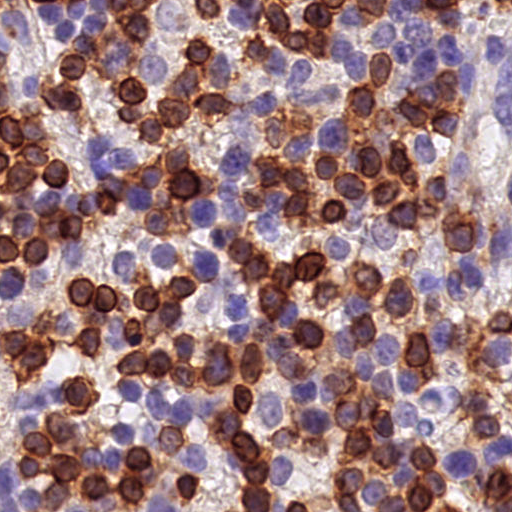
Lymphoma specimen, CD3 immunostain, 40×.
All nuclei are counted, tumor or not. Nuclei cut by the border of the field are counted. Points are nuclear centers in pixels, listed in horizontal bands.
59% of the counted nuclei are positive (130 of 221).
Positive:
(1, 58), (80, 43), (119, 4), (137, 26), (140, 4), (197, 51), (207, 6), (246, 13), (256, 49), (276, 61)
(277, 17), (297, 40), (317, 15), (333, 2), (371, 5), (439, 2), (448, 18), (2, 93), (68, 99), (72, 66)
(128, 113), (131, 90), (170, 111), (186, 81), (210, 103), (220, 71), (363, 100), (379, 68), (413, 113), (425, 95)
(445, 123), (447, 84), (2, 160), (10, 131), (19, 176), (32, 130), (34, 154), (55, 173), (115, 185), (150, 130)
(151, 176), (177, 158), (184, 185), (266, 169), (272, 131), (293, 178), (326, 166), (349, 186), (370, 161), (398, 161)
(408, 177), (437, 187), (7, 248), (23, 200), (23, 224), (35, 249), (51, 222), (71, 226), (88, 203), (105, 202)
(156, 221), (240, 249), (295, 203), (333, 210), (385, 193), (405, 214), (460, 236), (80, 291), (105, 299), (146, 298)
(170, 312), (182, 287), (256, 268), (272, 299), (283, 274), (309, 266), (323, 293), (366, 277), (399, 298), (14, 343)
(35, 356), (88, 339), (132, 330), (132, 363), (158, 362), (182, 372), (184, 346), (216, 365), (251, 363), (264, 331)
(280, 345), (288, 364), (308, 333), (339, 382), (363, 328), (416, 351), (501, 322), (36, 443), (59, 427), (76, 392)
(170, 439), (229, 422), (242, 398), (244, 445), (282, 436), (347, 414), (357, 442), (367, 406), (381, 422), (425, 427)
(487, 426), (29, 467), (56, 492), (64, 466), (95, 486), (131, 489), (138, 458), (147, 476), (185, 485), (256, 499)
(257, 473), (296, 507), (348, 505), (350, 481), (386, 455), (392, 505), (420, 496), (422, 457), (435, 481), (496, 485)
Negative:
(16, 23), (49, 13), (63, 31), (76, 7), (95, 24), (97, 2), (115, 56), (340, 49), (351, 17), (383, 35)
(397, 10), (404, 52), (414, 3), (419, 34), (449, 51), (494, 48), (29, 86), (152, 67), (264, 105), (299, 74)
(355, 65), (424, 64), (465, 76), (503, 108), (97, 145), (101, 168), (123, 158), (227, 190), (234, 159), (299, 146)
(332, 136), (424, 146), (460, 163), (46, 203), (71, 253), (72, 200), (139, 198), (163, 255), (203, 212), (232, 209)
(268, 226), (275, 200), (337, 247), (352, 219), (383, 231), (501, 243), (10, 283), (19, 313), (37, 276), (123, 262)
(204, 264), (206, 301), (238, 305), (288, 313), (357, 305), (427, 282), (455, 285), (470, 273), (115, 326), (237, 333)
(345, 341), (362, 366), (385, 348), (406, 381), (441, 334), (498, 350), (29, 422), (48, 393), (122, 432), (130, 389)
(156, 404), (181, 409), (270, 408), (304, 392), (315, 420), (382, 384), (403, 413), (439, 398), (8, 476), (30, 497)
(91, 457), (106, 503), (111, 458), (159, 505), (194, 456), (280, 470), (374, 492), (403, 475), (404, 450), (459, 464)
(498, 449)